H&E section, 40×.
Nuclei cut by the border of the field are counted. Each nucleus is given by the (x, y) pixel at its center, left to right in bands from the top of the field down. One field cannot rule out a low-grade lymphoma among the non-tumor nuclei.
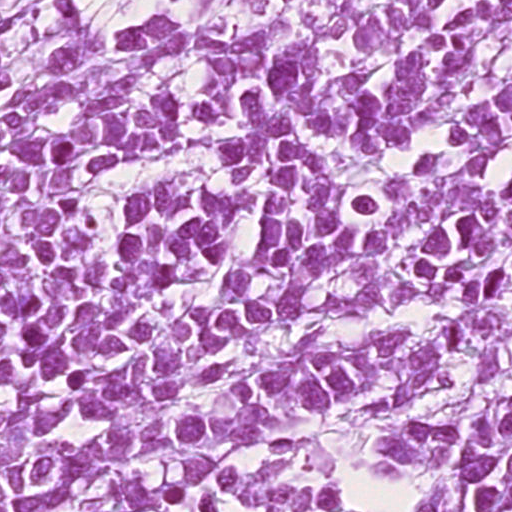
DLBCL.
172 of 189 nuclei (91%) belong to lymphoma cells.
The typical tumor nucleus covers about 1.8 times the area of a non-tumor nucleus.
Tumor nuclei:
(62, 61), (64, 7), (130, 39), (159, 26), (165, 50), (210, 44), (309, 61), (338, 28), (350, 11), (375, 37)
(396, 18), (413, 4), (422, 20), (434, 3), (436, 41), (456, 61), (457, 41), (460, 19), (484, 10), (503, 10)
(5, 81), (18, 98), (55, 97), (102, 105), (127, 80), (145, 119), (165, 104), (204, 113), (222, 65), (251, 65)
(281, 74), (302, 98), (329, 123), (352, 82), (365, 105), (397, 108), (409, 65), (411, 89), (445, 98), (484, 122)
(504, 99), (20, 183), (28, 150), (61, 153), (61, 177), (83, 134), (101, 163), (119, 137), (149, 142), (169, 131)
(232, 152), (241, 174), (275, 128), (284, 177), (290, 151), (315, 163), (396, 189), (405, 128), (424, 164), (457, 135)
(477, 164), (506, 191), (40, 220), (44, 251), (68, 208), (74, 243), (129, 248), (135, 208), (154, 235), (161, 197)
(178, 206), (208, 234), (213, 202), (215, 252), (269, 233), (273, 202), (294, 234), (318, 197), (326, 221), (344, 239)
(364, 205), (375, 240), (398, 222), (421, 211), (434, 198), (436, 242), (466, 228), (470, 201), (483, 245), (508, 218)
(1, 279), (13, 257), (29, 306), (53, 316), (64, 273), (77, 292), (93, 273), (119, 315), (124, 281), (162, 276)
(237, 281), (256, 312), (280, 258), (290, 302), (320, 259), (326, 305), (365, 297), (402, 294), (424, 269), (436, 291)
(452, 274), (470, 292), (492, 283), (2, 329), (5, 371), (32, 335), (48, 359), (75, 379), (86, 328), (111, 345)
(138, 370), (140, 332), (166, 361), (179, 330), (207, 331), (212, 373), (230, 323), (272, 382), (301, 344), (323, 359)
(339, 383), (359, 362), (389, 342), (424, 357), (452, 335), (487, 365), (49, 417), (94, 407), (116, 385), (118, 445)
(151, 431), (166, 390), (190, 429), (235, 432), (241, 391), (251, 414), (313, 395), (377, 407), (409, 387), (419, 430)
(446, 434), (483, 432), (505, 424), (11, 452), (15, 478), (26, 503), (41, 470), (56, 495), (138, 495), (197, 468)
(207, 503), (227, 479), (269, 470), (280, 494), (302, 500), (328, 499), (397, 449), (436, 457), (474, 465), (485, 498)
(504, 505), (509, 464)
Non-tumor nuclei:
(10, 21), (34, 12), (34, 34), (12, 120), (467, 88), (424, 190), (90, 222), (231, 212), (445, 379), (17, 416)
(29, 398), (280, 445), (79, 459), (114, 491), (173, 495), (385, 469), (433, 499)